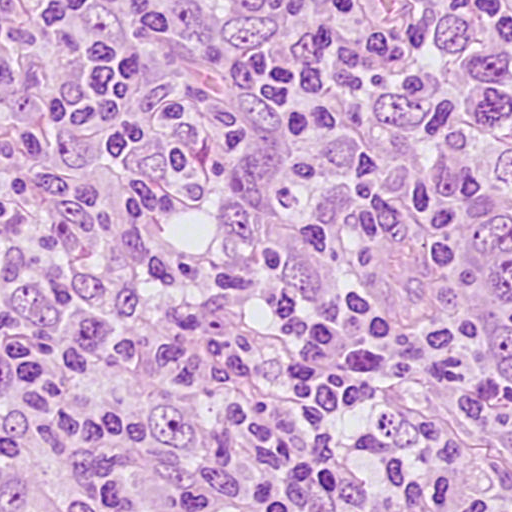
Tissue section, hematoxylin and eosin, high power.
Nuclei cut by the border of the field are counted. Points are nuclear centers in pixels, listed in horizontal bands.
Nuclei:
(6, 5), (21, 35), (53, 12), (69, 41), (75, 3), (100, 52), (102, 20), (138, 5), (139, 31), (154, 21)
(187, 10), (198, 32), (212, 54), (249, 30), (252, 4), (258, 62), (273, 2), (294, 5), (311, 45), (342, 5)
(348, 56), (377, 43), (396, 53), (415, 32), (428, 15), (451, 33), (457, 3), (488, 5), (505, 27), (5, 72)
(57, 109), (71, 91), (81, 114), (100, 78), (107, 109), (119, 89), (128, 65), (155, 96), (173, 109), (195, 92)
(225, 117), (240, 75), (259, 112), (274, 93), (281, 74), (295, 122), (310, 79), (322, 116), (346, 78), (355, 113)
(376, 79), (397, 109), (411, 83), (439, 115), (488, 66), (492, 106), (5, 148), (17, 185), (30, 142), (51, 183)
(73, 149), (115, 144), (132, 130), (141, 152), (153, 166), (177, 159), (185, 132), (192, 189), (217, 168), (234, 136)
(245, 183), (303, 170), (341, 151), (362, 189), (364, 164), (396, 178), (399, 142), (446, 182), (455, 139), (469, 185)
(504, 165), (2, 208), (15, 224), (47, 241), (66, 237), (75, 214), (85, 193), (103, 220), (132, 207), (133, 238)
(143, 192), (164, 203), (236, 220), (284, 197), (314, 235), (364, 255), (367, 221), (381, 204), (386, 220), (399, 231)
(420, 196), (440, 218), (441, 254), (480, 205), (492, 232), (12, 263), (34, 306), (59, 291), (86, 285), (125, 301)
(155, 267), (167, 278), (184, 268), (216, 302), (231, 281), (271, 257), (285, 305), (296, 275), (328, 311), (356, 303)
(414, 289), (446, 297), (468, 276), (501, 279), (4, 373), (7, 320), (15, 349), (28, 370), (41, 333), (44, 348)
(74, 360), (89, 327), (124, 348), (169, 353), (182, 378), (187, 321), (193, 360), (214, 324), (217, 347), (219, 374)
(236, 365), (242, 343), (269, 368), (294, 326), (300, 371), (311, 352), (319, 333), (334, 379), (362, 359), (378, 327)
(401, 339), (401, 369), (411, 352), (439, 338), (444, 368), (467, 328), (502, 340), (505, 368), (8, 447), (14, 424)
(35, 400), (50, 438), (51, 388), (67, 422), (91, 430), (112, 422), (135, 431), (169, 426), (221, 445), (235, 413)
(259, 407), (260, 431), (286, 426), (297, 442), (302, 389), (311, 413), (325, 397), (350, 395), (366, 390), (371, 443)
(386, 423), (404, 434), (430, 430), (469, 405), (487, 388), (502, 418), (507, 393), (12, 495), (79, 507), (82, 474)
(103, 464), (109, 493), (167, 457), (175, 475), (192, 501), (220, 480), (263, 491), (267, 457), (276, 507), (282, 448)
(295, 493), (301, 470), (319, 497), (321, 448), (326, 478), (352, 492), (394, 470), (412, 493), (425, 453), (440, 489)
(448, 451), (476, 506), (503, 475)
The field holds 213 nuclei.